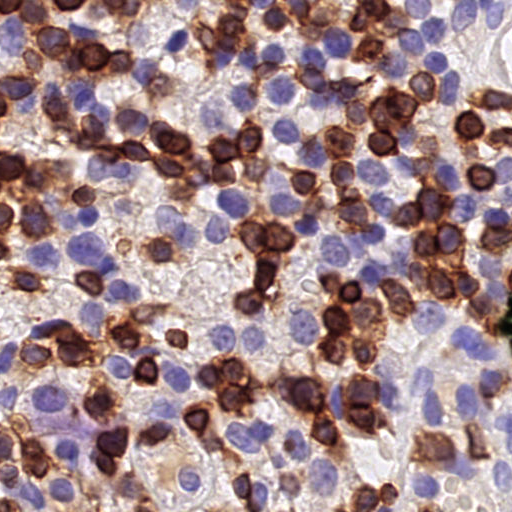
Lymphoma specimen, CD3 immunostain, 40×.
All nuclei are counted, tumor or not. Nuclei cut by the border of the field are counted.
About 58% of the roughly 170 nuclei counted are positive.